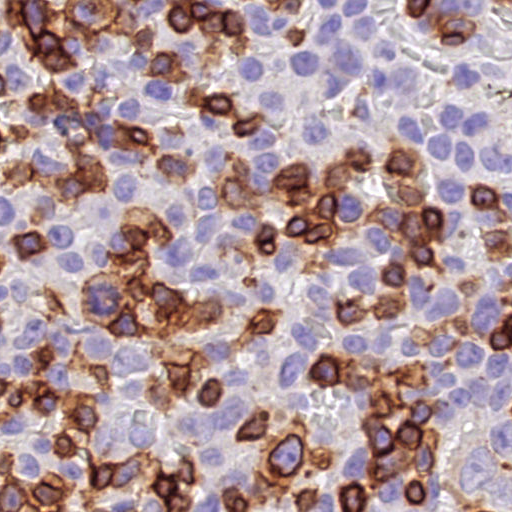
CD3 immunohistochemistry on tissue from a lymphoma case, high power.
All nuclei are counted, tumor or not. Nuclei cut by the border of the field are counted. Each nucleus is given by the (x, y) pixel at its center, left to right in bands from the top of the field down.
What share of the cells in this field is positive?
39% (81 positive).
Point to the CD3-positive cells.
(33, 16) (46, 42) (58, 60) (83, 14) (143, 39) (161, 63) (179, 19) (199, 10) (213, 23) (233, 23)
(293, 5) (294, 35) (416, 6) (452, 38) (1, 83) (37, 102) (220, 104) (247, 124) (19, 173) (20, 133)
(71, 188) (139, 135) (174, 166) (291, 177) (336, 175) (358, 159) (398, 162) (30, 242) (134, 235) (159, 231)
(233, 193) (267, 239) (295, 227) (317, 232) (326, 206) (391, 217) (409, 194) (411, 225) (422, 254) (431, 218)
(484, 197) (495, 237) (165, 298) (206, 309) (350, 313) (388, 304) (393, 275) (44, 355) (99, 373) (123, 324)
(178, 375) (262, 321) (325, 371) (415, 340) (499, 340) (508, 324) (15, 398) (47, 403) (63, 445) (86, 415)
(157, 395) (209, 391) (252, 428) (382, 407) (382, 440) (410, 433) (420, 412) (5, 462) (10, 498) (49, 488)
(101, 475) (124, 473) (163, 485) (177, 503) (185, 469) (239, 505) (286, 454) (353, 498) (389, 464) (414, 491)
(423, 458)